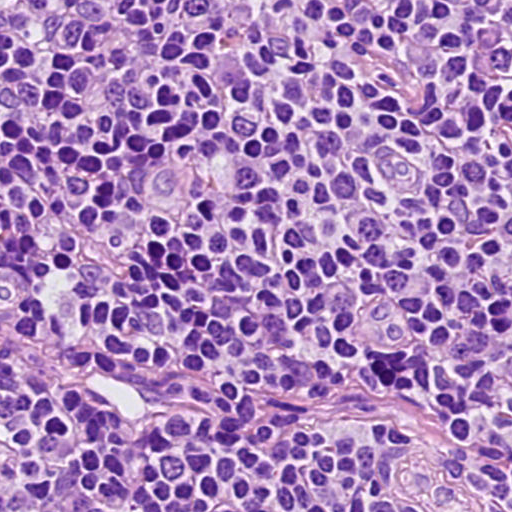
Tissue section, hematoxylin and eosin, high power.
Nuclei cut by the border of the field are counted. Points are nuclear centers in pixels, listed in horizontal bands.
The field holds 389 nuclei.
Nuclei:
(2, 56) (5, 41) (17, 20) (23, 56) (38, 2) (52, 25) (62, 61) (69, 2) (73, 32) (86, 41)
(91, 10) (96, 59) (101, 27) (117, 57) (125, 5) (136, 15) (145, 33) (149, 47) (158, 1) (158, 26)
(170, 50) (173, 4) (176, 36) (196, 5) (196, 59) (203, 39) (216, 21) (230, 32) (253, 33) (254, 63)
(265, 54) (278, 46) (281, 4) (299, 25) (299, 47) (313, 9) (328, 42) (334, 13) (344, 27) (350, 3)
(357, 48) (364, 35) (377, 20) (384, 41) (396, 25) (403, 8) (421, 11) (427, 29) (440, 10) (449, 39)
(466, 34) (473, 14) (481, 1) (487, 37) (500, 58) (8, 98) (13, 74) (28, 92) (52, 99) (55, 79)
(70, 109) (77, 79) (105, 123) (113, 92) (128, 75) (135, 119) (137, 98) (153, 80) (158, 117) (163, 94)
(170, 71) (174, 98) (189, 117) (191, 97) (201, 84) (210, 119) (239, 94) (242, 126) (258, 99) (283, 111)
(291, 89) (301, 67) (302, 123) (321, 114) (326, 87) (341, 69) (342, 120) (344, 96) (368, 89) (385, 102)
(386, 79) (386, 121) (408, 126) (427, 69) (428, 97) (431, 115) (453, 67) (474, 118) (475, 82) (491, 96)
(505, 112) (5, 147) (5, 175) (11, 128) (19, 162) (24, 145) (33, 133) (43, 153) (49, 171) (55, 132)
(68, 153) (77, 185) (83, 131) (89, 163) (101, 147) (105, 188) (113, 162) (121, 128) (137, 142) (137, 178)
(139, 159) (156, 149) (164, 182) (168, 133) (181, 129) (183, 150) (195, 187) (208, 147) (217, 135) (231, 145)
(245, 176) (252, 147) (268, 135) (272, 150) (279, 168) (291, 142) (298, 159) (300, 185) (313, 169) (329, 141)
(343, 185) (361, 168) (372, 141) (383, 151) (386, 169) (400, 168) (408, 143) (442, 161) (443, 178) (450, 129)
(457, 190) (473, 170) (490, 160) (493, 184) (504, 149) (508, 167) (4, 219) (10, 243) (16, 196) (22, 222)
(26, 243) (35, 206) (57, 206) (66, 241) (87, 214) (101, 200) (107, 215) (115, 241) (120, 193) (133, 203)
(155, 249) (158, 224) (174, 243) (193, 239) (194, 221) (205, 208) (217, 243) (236, 213) (237, 234) (241, 197)
(258, 239) (267, 195) (267, 214) (292, 205) (292, 238) (306, 231) (320, 193) (349, 241) (367, 229) (373, 194)
(375, 255) (405, 225) (412, 204) (423, 223) (428, 239) (432, 193) (446, 226) (450, 255) (459, 209) (475, 226)
(487, 214) (490, 247) (497, 200) (509, 225) (4, 292) (28, 303) (37, 312) (40, 268) (62, 260) (85, 290)
(85, 314) (89, 271) (101, 312) (118, 288) (119, 315) (134, 288) (136, 272) (144, 265) (150, 299) (155, 285)
(169, 280) (171, 301) (174, 261) (184, 275) (186, 314) (195, 294) (200, 262) (200, 318) (220, 307) (223, 284)
(230, 273) (250, 265) (268, 298) (286, 256) (292, 307) (293, 279) (304, 265) (312, 279) (314, 303) (327, 264)
(341, 301) (342, 319) (343, 256) (365, 275) (371, 288) (380, 311) (395, 279) (405, 263) (411, 303) (430, 312)
(435, 272) (445, 293) (466, 301) (474, 261) (479, 318) (480, 289) (498, 285) (499, 306) (3, 352) (5, 369)
(7, 383) (25, 325) (54, 327) (80, 357) (103, 361) (116, 344) (134, 324) (140, 354) (155, 323) (160, 356)
(191, 337) (192, 361) (208, 349) (214, 327) (224, 335) (235, 347) (246, 325) (251, 375) (262, 360) (272, 323)
(286, 381) (294, 364) (301, 323) (322, 367) (323, 335) (335, 378) (343, 346) (367, 377) (377, 366) (386, 355)
(387, 376) (394, 331) (403, 382) (407, 363) (417, 324) (421, 376) (438, 334) (440, 377) (459, 350) (468, 367)
(476, 339) (485, 381) (500, 324) (6, 406) (22, 436) (23, 402) (37, 384) (41, 410) (48, 443) (56, 426)
(70, 399) (84, 413) (92, 429) (100, 417) (113, 419) (114, 438) (157, 441) (174, 388) (177, 426) (199, 394)
(204, 426) (222, 403) (226, 438) (229, 390) (229, 423) (245, 408) (264, 432) (283, 419) (285, 404) (300, 438)
(317, 389) (318, 438) (344, 445) (351, 397) (364, 406) (378, 431) (397, 436) (444, 398) (456, 406) (459, 428)
(479, 397) (8, 471) (16, 500) (28, 467) (38, 489) (89, 459) (89, 479) (112, 487) (113, 463) (141, 495)
(149, 473) (152, 507) (162, 490) (171, 466) (172, 506) (182, 490) (198, 461) (199, 505) (209, 486) (225, 468)
(241, 488) (247, 457) (262, 492) (263, 469) (281, 449) (285, 497) (288, 474) (297, 452) (302, 496) (316, 509)
(317, 477) (326, 464) (338, 508) (345, 462) (346, 482) (356, 506) (365, 456) (366, 473) (375, 487) (381, 507)
(384, 470) (408, 509) (444, 494) (453, 467) (460, 454) (476, 480) (489, 451) (493, 471) (500, 490)